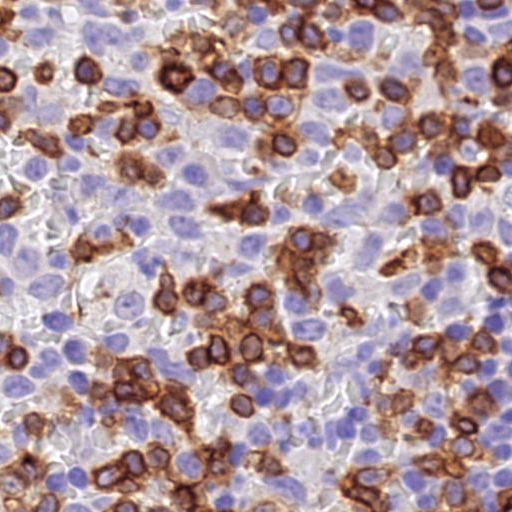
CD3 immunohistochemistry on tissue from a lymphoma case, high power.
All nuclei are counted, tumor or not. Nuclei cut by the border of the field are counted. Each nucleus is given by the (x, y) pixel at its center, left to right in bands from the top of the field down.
46% of the counted nuclei are positive (102 positive).
Positive:
(200, 44), (232, 26), (286, 33), (311, 36), (332, 12), (367, 2), (388, 11), (427, 15), (433, 54), (488, 3)
(2, 120), (6, 79), (45, 73), (80, 123), (88, 70), (105, 106), (142, 108), (177, 77), (221, 68), (225, 106)
(231, 81), (254, 106), (268, 73), (278, 104), (295, 71), (357, 90), (393, 88), (430, 126), (445, 73), (459, 126)
(502, 72), (46, 144), (125, 130), (132, 170), (146, 129), (153, 174), (283, 144), (344, 179), (384, 157), (403, 140)
(462, 181), (487, 173), (490, 135), (8, 206), (81, 250), (254, 214), (301, 238), (323, 241), (427, 203), (484, 252)
(165, 293), (195, 291), (258, 293), (284, 260), (303, 272), (348, 312), (392, 266), (500, 279), (3, 342), (17, 357)
(120, 371), (142, 370), (199, 357), (218, 350), (241, 372), (250, 346), (265, 324), (301, 355), (427, 343), (464, 363)
(483, 341), (33, 423), (97, 389), (108, 420), (123, 390), (176, 407), (242, 404), (404, 406), (423, 426), (462, 447)
(467, 425), (480, 402), (11, 503), (12, 482), (32, 467), (48, 503), (108, 475), (126, 484), (126, 507), (134, 463)
(158, 457), (184, 496), (216, 467), (253, 460), (265, 507), (271, 465), (367, 497), (372, 476), (432, 462), (453, 467)
(453, 493), (504, 498)